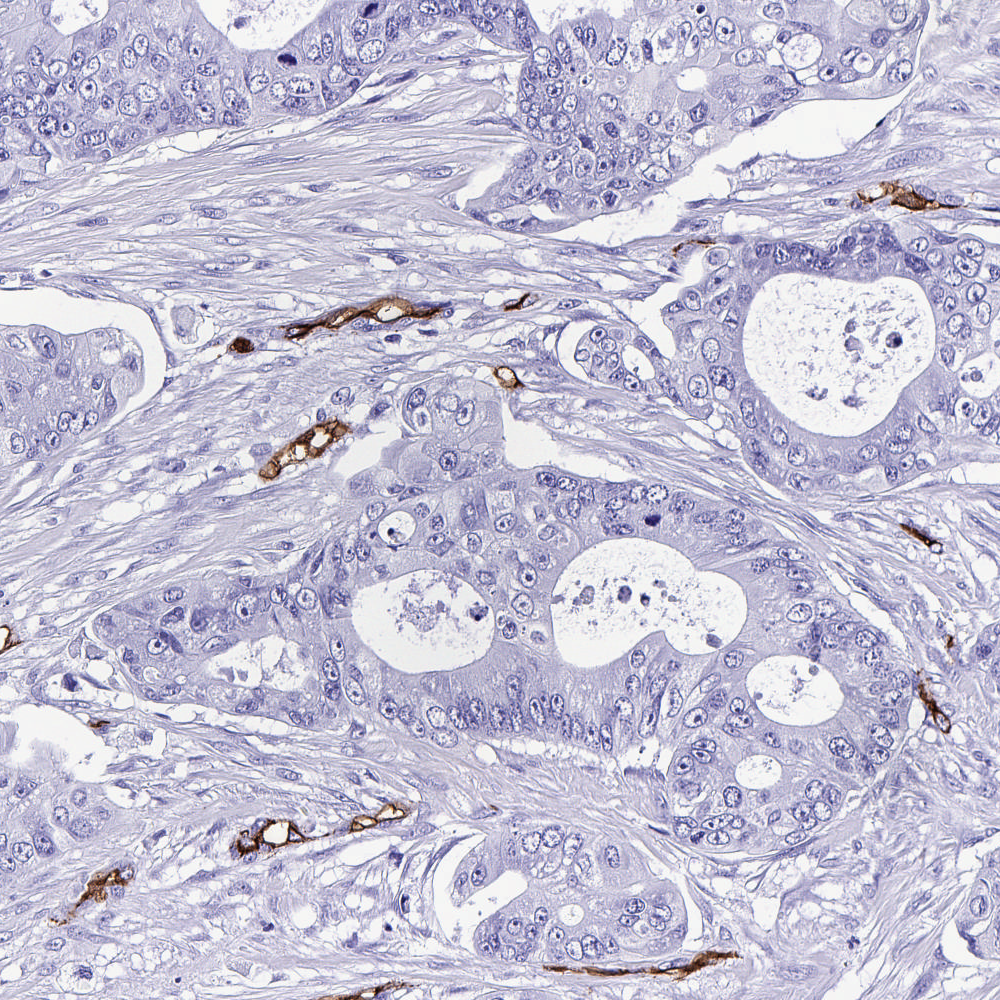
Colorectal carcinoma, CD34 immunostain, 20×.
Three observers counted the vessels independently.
The field holds about 15 CD34-positive vessels, or roughly 60 per mm². The observers' counts ran from 15 to 21.